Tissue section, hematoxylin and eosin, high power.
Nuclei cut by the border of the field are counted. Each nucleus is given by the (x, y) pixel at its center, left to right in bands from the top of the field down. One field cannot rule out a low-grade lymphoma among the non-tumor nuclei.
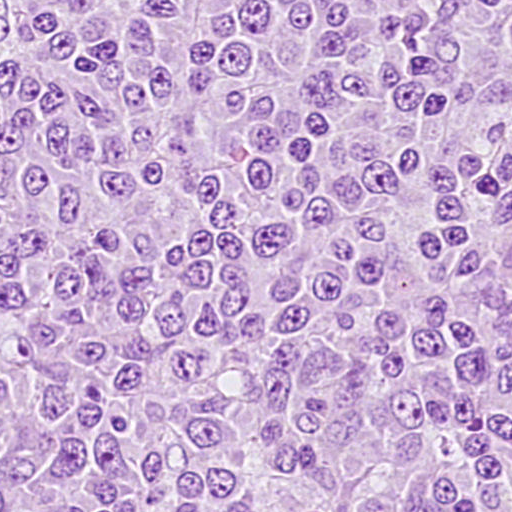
Diffuse large B-cell lymphoma (DLBCL).
112 of 178 nuclei (63%) belong to lymphoma cells.
The typical tumor nucleus covers about 1.8 times the area of a non-tumor nucleus.
Tumor nuclei:
(25, 32); (44, 22); (62, 44); (92, 29); (139, 27); (139, 44); (158, 7); (201, 52); (222, 25); (235, 58)
(253, 15); (300, 15); (331, 43); (336, 14); (389, 26); (6, 76); (22, 118); (52, 98); (94, 110); (110, 75)
(133, 94); (159, 81); (199, 81); (234, 101); (261, 107); (288, 123); (316, 90); (353, 85); (387, 75); (408, 95)
(422, 65); (434, 103); (496, 92); (5, 174); (9, 138); (34, 179); (57, 137); (82, 147); (113, 150); (117, 183)
(139, 134); (152, 172); (207, 190); (238, 153); (259, 173); (263, 137); (309, 177); (337, 154); (347, 188); (362, 151)
(378, 177); (441, 178); (468, 164); (29, 243); (68, 202); (140, 243); (174, 254); (199, 243); (222, 215); (229, 244)
(271, 238); (292, 197); (317, 212); (371, 229); (448, 208); (7, 263); (10, 295); (66, 283); (73, 316); (91, 271)
(130, 308); (134, 278); (169, 318); (198, 273); (234, 301); (285, 288); (292, 318); (326, 286); (369, 270); (468, 263)
(41, 334); (90, 352); (127, 376); (133, 349); (185, 364); (206, 321); (228, 331); (251, 324); (283, 356); (319, 366)
(389, 324); (428, 342); (461, 333); (472, 365); (54, 401); (88, 414); (203, 432); (271, 431); (276, 388); (344, 428)
(348, 389); (406, 408); (408, 446); (463, 409); (476, 444); (500, 425); (68, 457); (108, 455); (220, 481); (285, 458)
(306, 456); (487, 465)
Non-tumor nuclei:
(3, 7); (3, 28); (79, 4); (84, 63); (103, 49); (285, 1); (357, 53); (410, 29); (446, 10); (446, 50)
(489, 1); (138, 67); (185, 122); (316, 123); (464, 93); (66, 161); (177, 146); (299, 149); (408, 160); (487, 185)
(495, 131); (505, 167); (107, 239); (341, 249); (429, 244); (454, 234); (504, 208); (176, 297); (345, 319); (349, 301)
(434, 303); (435, 317); (436, 273); (497, 300); (15, 349); (158, 351); (380, 346); (392, 363); (502, 353); (504, 380)
(2, 389); (92, 393); (118, 422); (154, 412); (178, 412); (212, 405); (307, 422); (316, 404); (435, 412); (443, 445)
(475, 424); (1, 500); (16, 468); (74, 509); (105, 493); (122, 507); (150, 466); (154, 496); (175, 458); (185, 508)
(189, 485); (236, 507); (323, 477); (443, 490); (464, 506); (490, 497)